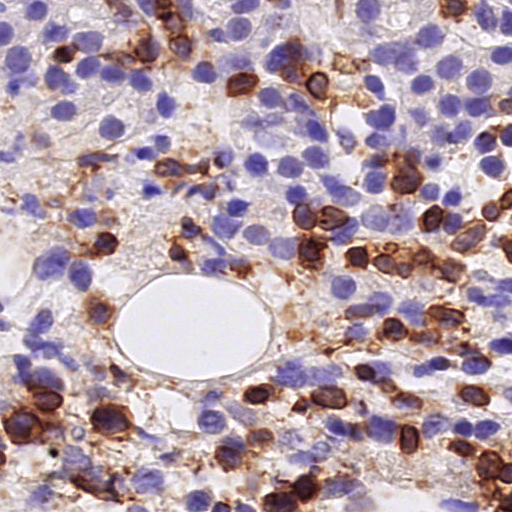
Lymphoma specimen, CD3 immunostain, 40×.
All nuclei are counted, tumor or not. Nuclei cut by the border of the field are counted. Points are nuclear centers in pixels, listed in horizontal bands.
Positive:
(63, 53); (148, 47); (179, 16); (181, 45); (348, 63); (455, 7); (241, 83); (296, 72); (318, 86); (93, 157)
(168, 167); (406, 180); (412, 156); (105, 242); (176, 252); (189, 227); (303, 217); (309, 249); (331, 216); (431, 219)
(468, 239); (490, 210); (506, 199); (506, 247); (100, 310); (357, 257); (361, 311); (384, 263); (405, 269); (445, 315)
(451, 271); (364, 371); (393, 329); (23, 427); (47, 399); (110, 420); (256, 394); (259, 435); (299, 406); (328, 397)
(407, 400); (409, 438); (461, 447); (473, 395); (2, 457); (227, 458); (278, 502); (304, 487); (488, 464); (506, 473)
CD3-positive cells: 50 (32% of all counted)